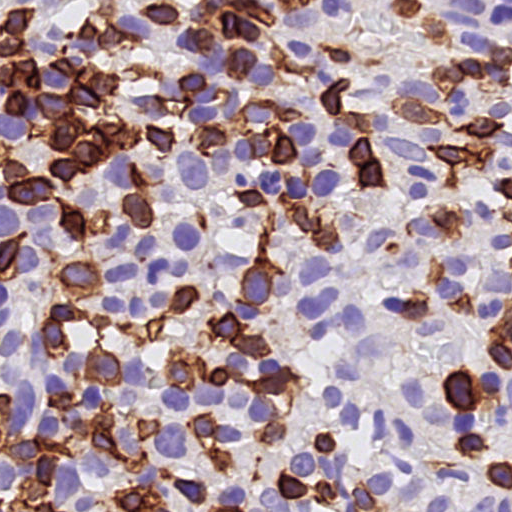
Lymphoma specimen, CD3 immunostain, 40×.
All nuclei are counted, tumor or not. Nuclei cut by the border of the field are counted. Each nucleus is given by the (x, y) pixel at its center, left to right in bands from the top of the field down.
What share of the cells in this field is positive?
36% (71 positive).
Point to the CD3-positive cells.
(9, 45) (15, 21) (87, 30) (106, 37) (161, 13) (204, 41) (229, 24) (240, 63) (247, 29) (259, 13)
(338, 55) (502, 56) (7, 73) (16, 103) (25, 64) (33, 79) (53, 104) (63, 65) (84, 95) (104, 82)
(150, 106) (192, 82) (333, 95) (470, 66) (481, 126) (497, 71) (14, 169) (30, 190) (63, 167) (64, 136)
(86, 151) (160, 137) (210, 136) (258, 144) (282, 150) (359, 152) (371, 173) (450, 154) (506, 187) (6, 252)
(73, 224) (136, 209) (249, 197) (306, 220) (445, 217) (61, 311) (77, 274) (182, 298) (256, 286) (53, 332)
(107, 366) (180, 373) (218, 375) (227, 325) (253, 344) (489, 382) (501, 354) (102, 441) (203, 426) (272, 431)
(323, 442) (459, 389) (470, 443) (24, 448) (44, 469) (131, 501) (188, 488) (291, 486) (324, 490) (362, 499)
(501, 474)